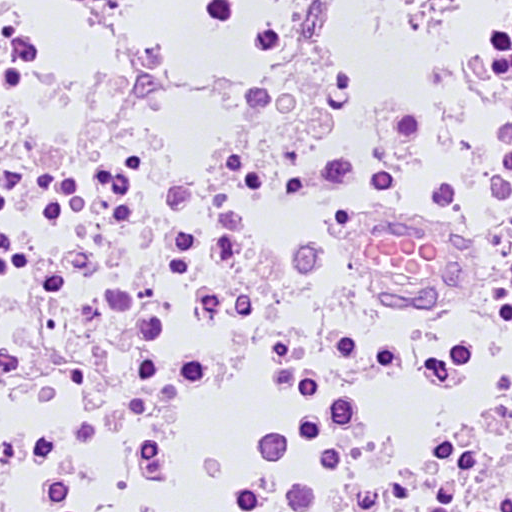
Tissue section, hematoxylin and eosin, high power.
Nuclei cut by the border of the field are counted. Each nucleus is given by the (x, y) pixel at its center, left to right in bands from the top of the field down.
The field holds 102 nuclei.
Nuclei:
(7, 30) (22, 49) (152, 57) (218, 9) (267, 40) (312, 17) (500, 40) (12, 77) (146, 84) (258, 96)
(285, 102) (321, 119) (341, 80) (406, 125) (477, 66) (500, 65) (11, 178) (44, 179) (68, 185) (103, 176)
(120, 184) (132, 161) (234, 162) (252, 180) (293, 184) (336, 169) (381, 179) (499, 187) (505, 132) (507, 160)
(1, 202) (3, 241) (51, 211) (76, 203) (81, 230) (121, 212) (176, 195) (183, 240) (218, 199) (224, 247)
(230, 219) (341, 216) (371, 251) (386, 246) (404, 229) (406, 245) (427, 251) (436, 197) (446, 192) (459, 241)
(2, 265) (19, 260) (53, 283) (79, 259) (118, 298) (177, 265) (210, 303) (242, 304) (305, 258) (393, 300)
(396, 260) (412, 266) (425, 298) (451, 273) (498, 293) (506, 311) (8, 361) (50, 324) (77, 375) (147, 369)
(150, 327) (192, 370) (280, 348) (284, 375) (345, 345) (384, 357) (436, 367) (459, 354) (503, 383) (42, 447)
(46, 394) (85, 432) (136, 406) (169, 390) (272, 446) (307, 386) (309, 428) (340, 412) (57, 491) (149, 451)
(153, 466) (211, 465) (247, 500) (299, 496) (330, 457) (355, 453) (366, 498) (399, 489) (443, 450) (444, 496)
(465, 458) (506, 505)